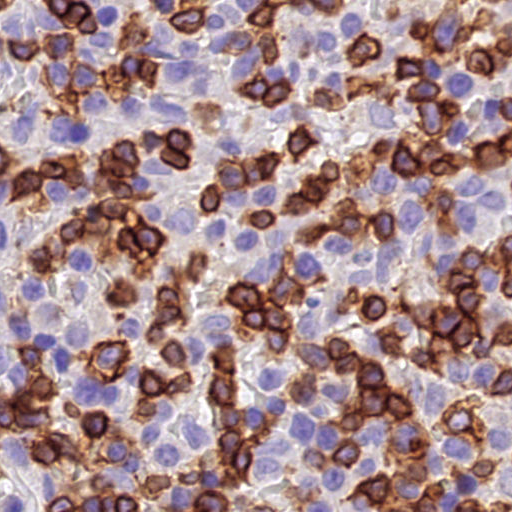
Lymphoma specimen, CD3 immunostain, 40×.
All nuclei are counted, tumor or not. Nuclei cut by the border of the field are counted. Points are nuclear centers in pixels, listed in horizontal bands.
CD3-positive cells: 137 of 252 (54%)
Positive:
(23, 49); (58, 5); (58, 45); (74, 15); (88, 24); (133, 33); (186, 16); (239, 40); (261, 15); (267, 46)
(276, 1); (327, 4); (364, 49); (419, 30); (446, 28); (464, 34); (479, 62); (482, 17); (505, 45); (115, 76)
(130, 65); (147, 68); (255, 88); (276, 93); (329, 99); (407, 67); (423, 90); (430, 116); (506, 107); (2, 161)
(2, 188); (27, 183); (51, 168); (68, 160); (74, 177); (114, 164); (119, 188); (126, 151); (149, 140); (174, 156)
(178, 139); (230, 176); (251, 169); (269, 164); (299, 140); (312, 191); (329, 169); (360, 166); (380, 146); (404, 161)
(430, 151); (442, 168); (489, 155); (506, 142); (55, 246); (71, 229); (97, 224); (111, 207); (127, 241); (131, 218)
(148, 239); (208, 198); (261, 218); (296, 204); (314, 232); (350, 225); (383, 225); (444, 202); (507, 248); (40, 259)
(121, 293); (167, 294); (167, 314); (196, 265); (242, 294); (253, 318); (277, 315); (283, 286); (373, 307); (421, 314)
(459, 280); (468, 299); (470, 258); (508, 280); (29, 356); (106, 357); (155, 334); (172, 353); (179, 382); (224, 362)
(276, 341); (312, 355); (337, 346); (346, 362); (370, 375); (390, 343); (420, 356); (440, 344); (445, 320); (465, 330)
(481, 349); (502, 382); (504, 334); (4, 415); (29, 418); (41, 386); (62, 444); (71, 409); (95, 423); (145, 406)
(150, 384); (221, 392); (228, 440); (229, 417); (304, 388); (352, 420); (372, 404); (398, 405); (459, 420); (43, 452)
(60, 504); (91, 504); (108, 504); (115, 452); (125, 504); (156, 483); (189, 476); (211, 501); (243, 453); (314, 457)
(347, 454); (376, 488); (417, 471); (424, 505); (434, 490); (468, 506); (483, 467)
Negative:
(13, 25); (29, 28); (44, 19); (98, 39); (106, 15); (151, 51); (162, 33); (164, 5); (188, 47); (215, 21)
(218, 43); (230, 13); (244, 63); (247, 3); (305, 8); (326, 39); (349, 23); (24, 124); (58, 73); (83, 75)
(94, 103); (128, 102); (166, 108); (177, 69); (273, 73); (294, 71); (334, 81); (380, 115); (431, 68); (459, 85)
(473, 109); (490, 108); (55, 190); (59, 128); (77, 131); (139, 182); (155, 166); (229, 147); (382, 180); (422, 185)
(456, 133); (469, 184); (1, 236); (150, 211); (181, 219); (215, 229); (233, 197); (245, 239); (265, 194); (274, 237)
(336, 244); (409, 216); (425, 245); (445, 241); (465, 213); (492, 199); (32, 287); (47, 316); (78, 291); (79, 260)
(263, 268); (306, 265); (310, 302); (360, 277); (362, 257); (386, 259); (443, 262); (488, 278); (17, 376); (19, 325)
(43, 340); (61, 360); (75, 334); (130, 327); (132, 373); (195, 349); (216, 322); (219, 339); (270, 378); (305, 323)
(456, 369); (483, 373); (88, 391); (110, 395); (149, 432); (162, 409); (194, 435); (253, 416); (275, 405); (301, 427)
(319, 410); (326, 437); (335, 392); (371, 432); (401, 437); (433, 399); (455, 447); (498, 440); (10, 504); (14, 450)
(47, 487); (116, 477); (132, 463); (165, 455); (180, 496); (209, 479); (265, 465); (318, 506); (333, 477); (364, 466)
(405, 489); (434, 463); (448, 501); (465, 484); (507, 481)